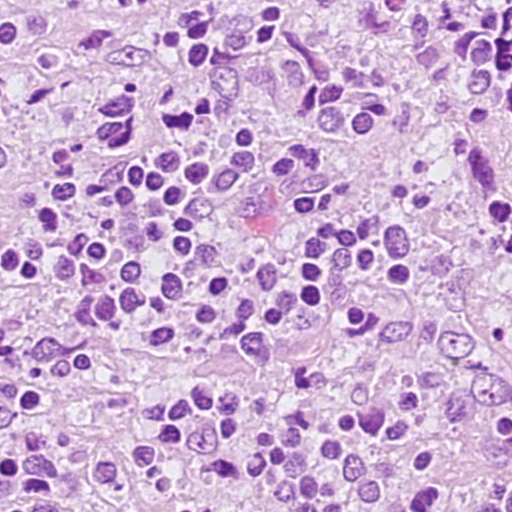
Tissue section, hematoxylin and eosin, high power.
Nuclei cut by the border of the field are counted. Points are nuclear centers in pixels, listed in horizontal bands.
Nuclei:
(7, 32); (36, 24); (47, 60); (94, 38); (125, 2); (128, 55); (170, 38); (189, 18); (197, 53); (198, 28)
(221, 56); (234, 41); (240, 23); (265, 32); (271, 13); (308, 57); (372, 20); (394, 4); (419, 31); (427, 56)
(454, 26); (465, 42); (480, 52); (489, 21); (503, 53); (506, 21); (39, 94); (117, 106); (130, 87); (165, 96)
(178, 119); (202, 107); (220, 106); (224, 81); (293, 72); (309, 98); (329, 93); (329, 118); (348, 73); (361, 122)
(369, 97); (374, 108); (376, 78); (440, 73); (478, 80); (478, 114); (508, 99); (2, 157); (59, 155); (63, 191)
(64, 170); (76, 147); (108, 178); (116, 132); (135, 175); (154, 180); (167, 160); (196, 172); (225, 179); (242, 160)
(244, 137); (262, 188); (282, 166); (288, 184); (297, 151); (312, 158); (314, 183); (340, 187); (399, 190); (419, 166)
(460, 145); (481, 168); (27, 200); (33, 249); (48, 218); (77, 242); (96, 250); (105, 200); (107, 223); (124, 195)
(152, 231); (171, 194); (182, 224); (182, 244); (199, 206); (205, 253); (254, 216); (303, 204); (314, 247); (323, 201)
(324, 230); (346, 236); (363, 229); (395, 241); (420, 199); (499, 210); (508, 244); (9, 259); (28, 269); (64, 267)
(85, 311); (90, 274); (104, 307); (130, 271); (131, 298); (156, 303); (171, 286); (205, 314); (217, 284); (244, 309)
(266, 275); (272, 316); (285, 300); (310, 271); (310, 295); (334, 279); (337, 294); (341, 257); (355, 314); (364, 258)
(398, 273); (441, 265); (1, 333); (5, 349); (12, 323); (35, 371); (45, 349); (61, 368); (81, 361); (161, 335)
(237, 326); (251, 342); (301, 321); (301, 377); (317, 379); (363, 325); (395, 330); (406, 380); (427, 332); (428, 379)
(455, 344); (498, 333); (6, 416); (8, 389); (29, 399); (32, 441); (62, 439); (155, 412); (169, 433); (179, 409)
(203, 402); (203, 437); (226, 427); (227, 403); (264, 438); (292, 434); (301, 420); (346, 422); (360, 395); (371, 420)
(396, 429); (407, 400); (455, 408); (490, 389); (504, 425); (8, 467); (36, 485); (39, 465); (45, 508); (104, 471)
(143, 455); (151, 471); (163, 483); (222, 468); (255, 464); (276, 455); (285, 490); (294, 465); (305, 507); (308, 486)
(326, 489); (331, 448); (331, 507); (353, 467); (368, 490); (385, 469); (422, 459); (423, 500); (491, 507); (499, 490)
(508, 502)
The field holds 191 nuclei.